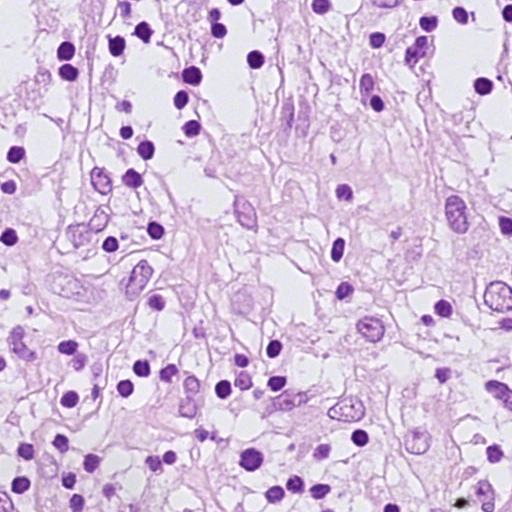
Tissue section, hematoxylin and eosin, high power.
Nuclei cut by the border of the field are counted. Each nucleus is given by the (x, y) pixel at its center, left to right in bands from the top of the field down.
Nuclei:
(65, 50); (116, 44); (125, 8); (143, 31); (215, 13); (218, 30); (235, 2); (255, 58); (320, 6); (377, 39)
(385, 2); (416, 50); (428, 22); (459, 15); (507, 12); (67, 72); (124, 106); (180, 99); (192, 75); (286, 119)
(303, 117); (366, 85); (376, 103); (483, 85); (8, 186); (15, 153); (100, 180); (126, 131); (132, 178); (145, 149)
(191, 128); (9, 236); (78, 234); (110, 243); (155, 229); (245, 212); (337, 249); (343, 192); (456, 214); (504, 224)
(4, 293); (68, 287); (138, 278); (156, 302); (185, 294); (242, 302); (260, 294); (343, 289); (426, 319); (443, 308)
(498, 296); (1, 362); (20, 344); (67, 346); (79, 360); (96, 368); (141, 368); (168, 372); (198, 331); (240, 359)
(243, 380); (273, 348); (276, 382); (370, 328); (442, 373); (505, 323); (13, 418); (60, 442); (69, 399); (95, 392)
(125, 388); (188, 407); (191, 386); (200, 433); (223, 388); (257, 392); (284, 401); (347, 409); (359, 437); (416, 439)
(499, 392); (5, 503); (20, 484); (25, 450); (48, 465); (68, 479); (76, 503); (91, 462); (108, 490); (154, 463)
(169, 456); (251, 458); (274, 494); (295, 484); (319, 490); (322, 451); (391, 507); (484, 490); (487, 507); (494, 452)
The field holds 100 nuclei.